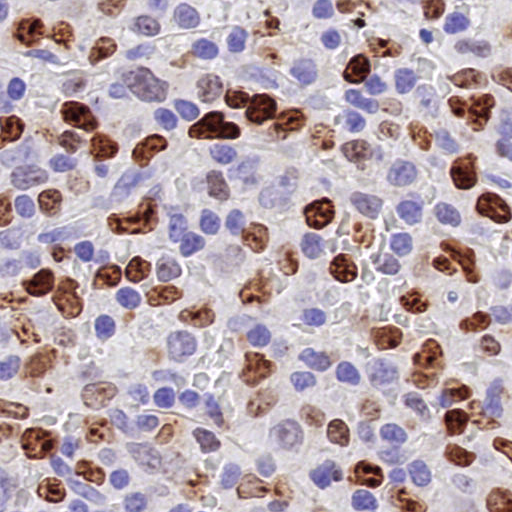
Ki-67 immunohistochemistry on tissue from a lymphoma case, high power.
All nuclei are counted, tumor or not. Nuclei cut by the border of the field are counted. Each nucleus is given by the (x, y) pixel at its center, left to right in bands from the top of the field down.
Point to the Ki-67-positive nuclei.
(28, 30) (62, 33) (101, 49) (111, 7) (147, 25) (347, 5) (384, 47) (432, 7) (74, 84) (78, 115)
(145, 84) (209, 87) (235, 97) (261, 108) (289, 119) (355, 68) (392, 105) (457, 105) (468, 77) (480, 108)
(502, 76) (9, 129) (27, 176) (68, 142) (78, 180) (102, 146) (147, 149) (213, 128) (216, 184) (322, 135)
(356, 150) (390, 128) (417, 133) (462, 171) (5, 208) (49, 200) (56, 252) (136, 217) (255, 236) (319, 213)
(362, 233) (366, 203) (493, 207) (12, 300) (38, 282) (68, 297) (107, 276) (138, 269) (163, 295) (167, 268)
(196, 315) (256, 289) (287, 259) (344, 267) (386, 263) (413, 300) (443, 264) (460, 257) (23, 328) (40, 362)
(64, 335) (255, 368) (384, 337) (426, 364) (475, 321) (489, 343) (8, 431) (12, 409) (38, 441) (98, 394)
(99, 431) (163, 433) (205, 439) (261, 401) (312, 414) (338, 431) (368, 409) (417, 405) (454, 421) (456, 389)
(480, 415) (503, 446) (50, 488) (88, 470) (199, 485) (252, 487) (281, 487) (365, 473) (407, 500) (459, 455)
(500, 499)
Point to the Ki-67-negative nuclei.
(3, 9) (43, 55) (140, 51) (185, 15) (204, 48) (237, 39) (322, 9) (330, 38) (424, 35) (455, 23)
(473, 46) (16, 89) (115, 90) (164, 119) (186, 108) (261, 76) (304, 70) (351, 121) (361, 101) (375, 84)
(404, 80) (428, 101) (504, 122) (62, 162) (101, 169) (124, 184) (221, 153) (245, 168) (402, 172) (444, 139)
(498, 180) (503, 149) (11, 239) (25, 205) (60, 232) (83, 249) (176, 226) (190, 244) (209, 220) (234, 221)
(312, 245) (401, 243) (409, 210) (446, 213) (9, 268) (30, 258) (100, 256) (128, 296) (312, 317) (500, 313)
(9, 367) (102, 326) (179, 344) (258, 336) (301, 379) (315, 359) (346, 373) (381, 373) (69, 446) (123, 423)
(139, 392) (147, 420) (163, 397) (189, 397) (212, 408) (287, 434) (366, 434) (392, 433) (493, 395) (58, 465)
(76, 506) (85, 490) (107, 455) (119, 479) (135, 501) (145, 455) (230, 474) (264, 463) (276, 505) (325, 474)
(362, 499) (391, 453) (397, 475) (418, 472) (464, 482)
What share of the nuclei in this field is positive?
52%: 91 of 176.